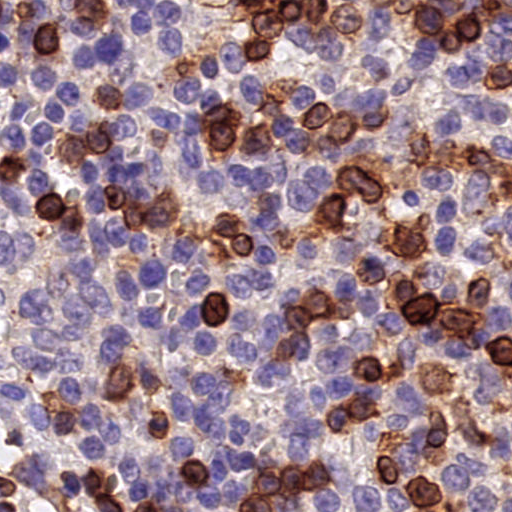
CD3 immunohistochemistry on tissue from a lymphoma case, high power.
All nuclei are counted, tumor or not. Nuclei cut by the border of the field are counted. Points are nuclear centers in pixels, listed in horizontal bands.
Positive:
(23, 10); (46, 38); (92, 10); (244, 9); (256, 50); (267, 23); (291, 9); (346, 19); (429, 20); (449, 4)
(449, 42); (468, 26); (107, 97); (317, 116); (501, 74); (11, 167); (71, 149); (97, 139); (221, 136); (255, 140)
(342, 128); (360, 182); (419, 146); (44, 196); (115, 196); (133, 217); (163, 213); (226, 224); (241, 244); (333, 210)
(407, 241); (214, 308); (296, 317); (316, 303); (371, 270); (416, 303); (458, 318); (478, 292); (119, 382); (283, 349)
(300, 343); (367, 368); (433, 377); (500, 351); (63, 422); (157, 423); (336, 418); (361, 408); (436, 435); (6, 486)
(7, 506); (90, 480); (108, 504); (144, 506); (194, 471); (254, 505); (267, 482); (292, 478); (314, 475); (385, 469)
(422, 492)
Negative:
(3, 42); (5, 12); (24, 36); (80, 27); (83, 58); (108, 48); (140, 22); (167, 12); (169, 41); (231, 57)
(302, 37); (330, 44); (378, 24); (421, 55); (6, 74); (17, 110); (44, 78); (53, 111); (67, 92); (77, 120)
(123, 127); (136, 95); (163, 118); (187, 89); (192, 123); (209, 66); (209, 101); (250, 88); (281, 124); (302, 96)
(326, 83); (369, 99); (375, 119); (376, 67); (400, 85); (449, 123); (497, 116); (14, 135); (40, 133); (88, 172)
(112, 157); (116, 174); (135, 169); (140, 191); (153, 161); (188, 148); (210, 181); (238, 174); (262, 179); (296, 141)
(317, 178); (436, 178); (501, 146); (6, 248); (14, 200); (24, 243); (68, 240); (93, 198); (97, 238); (115, 231)
(137, 242); (184, 249); (264, 254); (266, 220); (301, 195); (306, 247); (410, 197); (445, 209); (445, 239); (474, 192)
(479, 251); (507, 223); (2, 296); (31, 302); (57, 285); (75, 311); (82, 266); (95, 295); (125, 284); (148, 317)
(151, 273); (190, 318); (198, 282); (237, 286); (243, 318); (257, 277); (345, 286); (368, 303); (432, 274); (448, 291)
(498, 319); (24, 357); (45, 339); (69, 361); (110, 351); (118, 333); (149, 380); (202, 382); (205, 342); (233, 343)
(247, 353); (268, 373); (270, 331); (335, 357); (390, 323); (407, 348); (432, 336); (455, 349); (481, 337); (12, 391)
(39, 415); (70, 390); (89, 414); (92, 447); (109, 431); (180, 406); (180, 447); (213, 404); (234, 420); (235, 437)
(244, 426); (296, 403); (311, 427); (317, 395); (338, 386); (370, 430); (397, 421); (408, 397); (487, 384); (501, 446)
(31, 471); (69, 482); (129, 469); (137, 492); (207, 496); (216, 469); (233, 490); (240, 460); (299, 448); (326, 501)
(365, 499); (396, 500); (405, 455); (454, 478); (470, 463); (482, 499)
29% of the counted nuclei are positive (61 of 207).